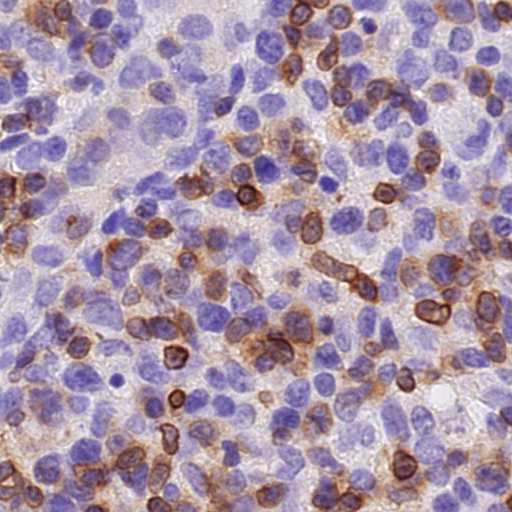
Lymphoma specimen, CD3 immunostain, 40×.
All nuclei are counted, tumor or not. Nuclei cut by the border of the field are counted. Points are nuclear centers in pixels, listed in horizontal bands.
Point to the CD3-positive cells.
(46, 20), (62, 9), (167, 47), (291, 35), (299, 14), (316, 2), (329, 54), (340, 17), (459, 10), (503, 11)
(13, 122), (162, 91), (223, 106), (294, 66), (297, 124), (340, 96), (341, 75), (377, 90), (397, 99), (418, 112)
(477, 81), (493, 105), (7, 186), (34, 182), (190, 187), (207, 182), (240, 173), (246, 144), (283, 137), (306, 170)
(426, 139), (427, 160), (509, 141), (0, 210), (18, 236), (31, 207), (78, 226), (158, 228), (216, 238), (246, 194)
(311, 228), (376, 218), (384, 193), (447, 226), (475, 229), (485, 244), (488, 195), (505, 248), (75, 296), (187, 261)
(215, 283), (333, 266), (366, 287), (409, 271), (432, 311), (439, 268), (451, 294), (467, 276), (487, 307), (61, 326)
(78, 346), (137, 328), (162, 327), (175, 356), (187, 328), (237, 329), (264, 362), (281, 347), (298, 327), (405, 379)
(494, 347), (15, 417), (169, 437), (176, 398), (201, 428), (280, 436), (319, 416), (6, 469), (6, 491), (15, 503)
(18, 479), (32, 496), (92, 476), (94, 508), (130, 457), (157, 505), (158, 477), (271, 494), (325, 493), (351, 500)
(403, 465), (404, 494), (454, 458), (491, 480)
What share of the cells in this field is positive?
37% (94 positive).